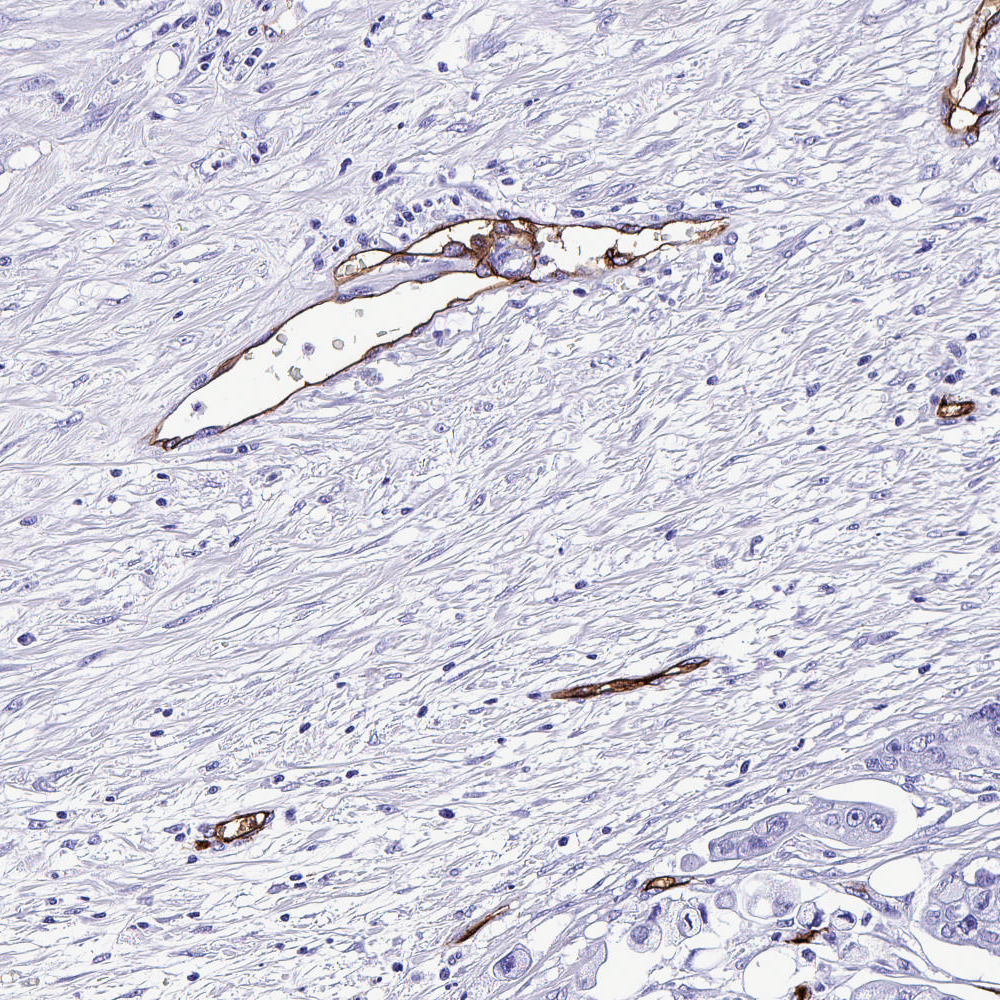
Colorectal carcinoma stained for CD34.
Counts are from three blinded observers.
Vessel count, median: 11
Range across observers: 8 to 14
Microvessel density: about 40 per mm²